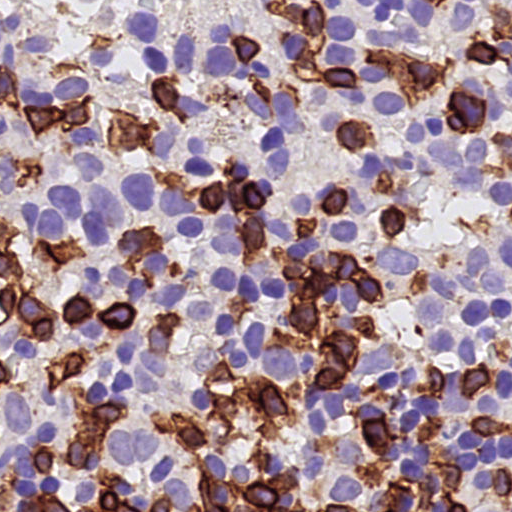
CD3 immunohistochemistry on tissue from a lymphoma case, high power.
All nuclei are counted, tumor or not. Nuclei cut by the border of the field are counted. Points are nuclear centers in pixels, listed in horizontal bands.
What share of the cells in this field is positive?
28% (61 positive).
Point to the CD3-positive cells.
(245, 47); (293, 11); (312, 19); (381, 57); (481, 52); (5, 83); (43, 117); (75, 112); (165, 94); (340, 76)
(421, 73); (454, 122); (469, 108); (352, 135); (130, 241); (212, 196); (252, 234); (253, 196); (305, 226); (335, 201)
(393, 222); (3, 262); (7, 299); (30, 309); (75, 309); (117, 316); (292, 272); (304, 316); (315, 280); (346, 268)
(368, 287); (1, 372); (44, 327); (65, 369); (325, 377); (334, 362); (342, 345); (364, 325); (435, 378); (474, 380)
(105, 414); (192, 436); (273, 402); (375, 432); (429, 429); (488, 425); (42, 460); (54, 505); (74, 452); (92, 461)
(109, 500); (125, 508); (160, 506); (207, 498); (220, 495); (259, 494); (337, 508); (404, 503); (430, 485); (451, 476)
(501, 482)